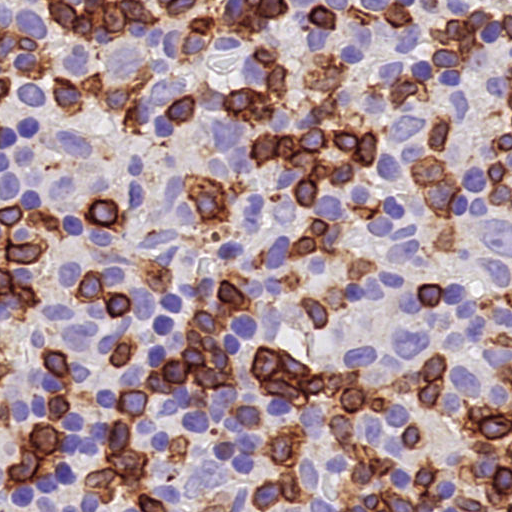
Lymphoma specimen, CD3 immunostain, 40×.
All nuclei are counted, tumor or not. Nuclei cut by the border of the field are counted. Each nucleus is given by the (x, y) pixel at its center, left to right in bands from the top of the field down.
Positive:
(6, 44), (25, 62), (27, 44), (61, 13), (82, 24), (92, 4), (101, 35), (113, 18), (136, 10), (165, 1)
(181, 6), (200, 23), (232, 9), (265, 56), (267, 7), (322, 16), (397, 15), (429, 3), (445, 58), (449, 32)
(467, 43), (477, 20), (507, 24), (2, 87), (67, 96), (117, 98), (181, 108), (237, 102), (276, 80), (321, 83)
(323, 109), (402, 92), (264, 150), (285, 145), (303, 159), (305, 191), (312, 138), (342, 173), (346, 141), (367, 148)
(428, 170), (438, 133), (495, 171), (505, 141), (10, 215), (23, 252), (103, 212), (206, 202), (305, 245), (317, 226)
(330, 238), (438, 195), (446, 239), (500, 194), (3, 280), (24, 293), (90, 285), (117, 305), (159, 279), (229, 292)
(314, 312), (333, 297), (359, 268), (429, 294), (56, 364), (120, 355), (175, 371), (192, 356), (193, 338), (205, 321)
(208, 343), (211, 378), (219, 357), (264, 363), (291, 364), (340, 381), (432, 367), (44, 438), (57, 407), (117, 435)
(133, 402), (158, 385), (178, 444), (280, 388), (315, 384), (352, 397), (377, 403), (411, 436), (431, 390), (483, 447)
(495, 426), (24, 466), (100, 477), (124, 459), (149, 504), (265, 494), (281, 448), (287, 486), (358, 508), (364, 473)
(371, 500), (399, 505), (425, 477), (467, 503), (486, 464), (503, 478)
42% of the counted nuclei are positive (106 positive).